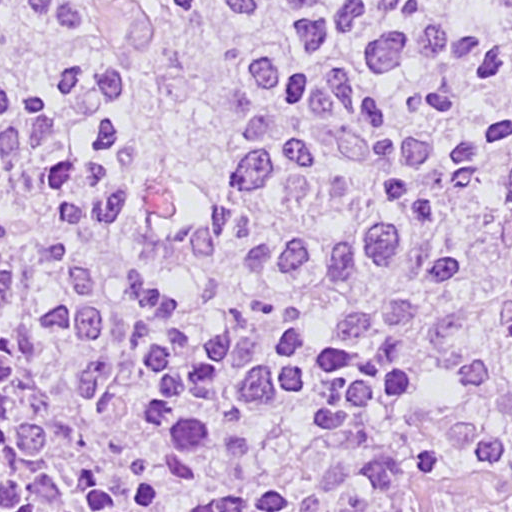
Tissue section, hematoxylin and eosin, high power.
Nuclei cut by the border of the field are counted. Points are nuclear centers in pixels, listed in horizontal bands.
Nuclei:
(39, 5); (68, 16); (183, 3); (241, 5); (310, 32); (347, 15); (385, 51); (386, 4); (409, 6); (432, 40)
(463, 45); (490, 62); (3, 101); (32, 103); (68, 79); (109, 82); (258, 126); (263, 72); (295, 87); (320, 102)
(339, 85); (371, 111); (438, 101); (8, 140); (39, 129); (59, 173); (93, 172); (104, 135); (125, 154); (251, 170)
(296, 185); (297, 151); (350, 143); (382, 146); (394, 187); (414, 150); (463, 151); (463, 175); (498, 130); (2, 231)
(56, 250); (70, 212); (109, 206); (157, 202); (182, 231); (201, 241); (219, 218); (241, 226); (292, 254); (381, 241)
(421, 209); (4, 280); (55, 317); (80, 279); (134, 283); (149, 297); (166, 307); (209, 290); (237, 316); (257, 256)
(261, 306); (290, 313); (339, 260); (399, 311); (442, 268); (4, 345); (4, 371); (23, 341); (87, 322); (90, 378)
(137, 332); (156, 357); (177, 337); (200, 371); (217, 345); (242, 352); (288, 342); (290, 378); (333, 358); (353, 325)
(368, 368); (386, 350); (395, 382); (473, 372); (29, 437); (62, 429); (80, 440); (103, 400); (115, 447); (156, 411)
(169, 385); (188, 433); (198, 391); (232, 413); (236, 445); (256, 385); (329, 418); (330, 389); (358, 392); (462, 432)
(9, 456); (9, 494); (26, 507); (44, 487); (85, 479); (97, 499); (138, 465); (144, 494); (178, 466); (203, 507)
(230, 503); (270, 501); (310, 503); (332, 476); (375, 474); (388, 461); (426, 459); (489, 449)
The field holds 118 nuclei.